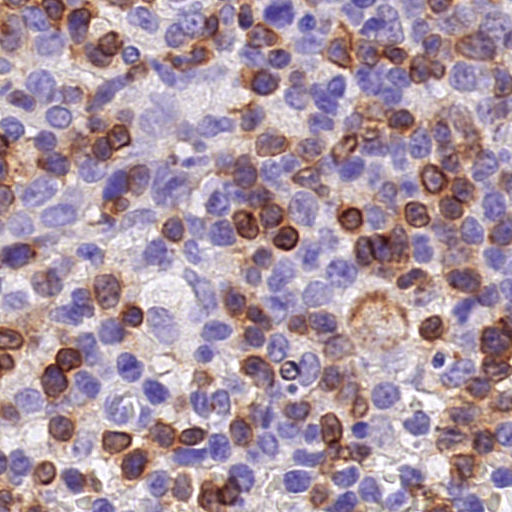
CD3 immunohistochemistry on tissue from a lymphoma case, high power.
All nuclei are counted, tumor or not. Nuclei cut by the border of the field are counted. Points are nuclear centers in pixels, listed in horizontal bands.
51% of the counted nuclei are positive (99 positive).
Positive:
(10, 33), (16, 3), (53, 8), (77, 24), (95, 55), (108, 42), (191, 58), (245, 16), (261, 36), (278, 58)
(339, 52), (369, 52), (396, 55), (432, 44), (439, 4), (476, 46), (21, 100), (70, 94), (252, 117), (265, 82)
(401, 119), (424, 69), (500, 80), (2, 168), (58, 163), (100, 148), (118, 136), (138, 179), (245, 174), (271, 145)
(308, 148), (343, 147), (433, 177), (451, 162), (462, 187), (505, 182), (5, 196), (18, 254), (172, 228), (244, 222)
(270, 214), (285, 237), (351, 218), (362, 251), (380, 246), (399, 243), (416, 214), (450, 208), (501, 233), (47, 281)
(106, 290), (132, 315), (235, 301), (253, 276), (258, 316), (262, 256), (409, 278), (465, 279), (488, 295), (6, 361)
(10, 338), (52, 380), (67, 357), (253, 336), (258, 369), (298, 324), (322, 320), (329, 377), (338, 346), (431, 328)
(496, 340), (496, 370), (10, 412), (60, 428), (114, 440), (161, 434), (191, 435), (240, 432), (297, 409), (330, 427)
(348, 390), (359, 406), (449, 438), (460, 415), (478, 387), (482, 443), (500, 402), (2, 462), (5, 499), (46, 472)
(74, 480), (134, 463), (182, 487), (209, 497), (229, 492), (318, 494), (332, 457), (358, 450), (464, 463)